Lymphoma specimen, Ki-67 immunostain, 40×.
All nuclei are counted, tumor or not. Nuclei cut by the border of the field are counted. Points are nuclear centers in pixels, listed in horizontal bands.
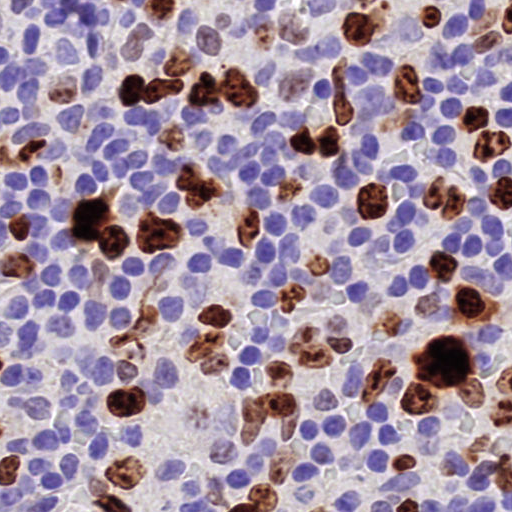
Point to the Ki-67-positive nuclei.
(135, 42), (159, 8), (178, 62), (207, 40), (222, 20), (265, 34), (293, 27), (357, 28), (430, 17), (484, 22)
(486, 41), (507, 18), (62, 92), (130, 89), (161, 88), (203, 90), (237, 87), (295, 83), (341, 95), (406, 84)
(475, 118), (30, 148), (172, 137), (188, 175), (289, 188), (303, 142), (328, 141), (490, 145), (19, 226), (88, 218)
(113, 241), (156, 232), (202, 192), (247, 227), (372, 199), (434, 193), (452, 203), (501, 193), (16, 265), (98, 269)
(214, 315), (290, 296), (318, 265), (426, 304), (442, 266), (468, 300), (126, 370), (136, 328), (204, 344), (214, 363)
(277, 370), (295, 347), (307, 334), (316, 357), (337, 322), (339, 343), (377, 377), (388, 322), (442, 362), (505, 381)
(125, 400), (248, 432), (252, 411), (277, 403), (288, 426), (324, 399), (416, 399), (471, 393), (479, 444), (501, 412)
(8, 469), (97, 486), (113, 503), (125, 471), (223, 450), (241, 507), (264, 496), (282, 464), (403, 462), (407, 505)
(504, 472)
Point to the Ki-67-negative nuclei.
(3, 55), (20, 5), (29, 38), (55, 16), (66, 52), (69, 4), (87, 13), (90, 43), (103, 17), (127, 19)
(137, 2), (186, 19), (257, 19), (264, 4), (306, 53), (321, 6), (329, 47), (410, 28), (439, 58), (455, 27)
(461, 53), (476, 8), (493, 57), (9, 75), (9, 114), (27, 90), (35, 66), (70, 118), (92, 76), (134, 116)
(153, 123), (193, 115), (261, 123), (265, 72), (290, 119), (321, 87), (355, 76), (369, 97), (378, 64), (426, 102)
(432, 85), (450, 107), (456, 85), (484, 78), (503, 117), (506, 92), (15, 180), (29, 132), (38, 175), (53, 149)
(84, 183), (99, 136), (99, 169), (114, 147), (119, 166), (139, 156), (140, 179), (163, 165), (202, 140), (219, 169)
(227, 145), (244, 154), (249, 171), (273, 175), (274, 141), (345, 177), (361, 162), (368, 144), (403, 173), (413, 132)
(443, 134), (446, 156), (477, 174), (500, 167), (2, 231), (9, 209), (37, 223), (38, 197), (38, 251), (60, 239)
(61, 209), (153, 193), (168, 201), (197, 227), (258, 196), (264, 250), (275, 224), (288, 246), (302, 215), (323, 195)
(358, 235), (381, 243), (393, 225), (403, 240), (406, 210), (450, 241), (464, 224), (471, 245), (476, 204), (491, 226)
(494, 247), (16, 307), (42, 297), (50, 274), (67, 300), (78, 276), (93, 314), (119, 288), (119, 316), (132, 265)
(162, 261), (169, 308), (198, 262), (230, 256), (252, 272), (263, 298), (277, 274), (341, 268), (357, 291), (397, 286)
(418, 275), (480, 278), (504, 267), (4, 334), (11, 373), (27, 335), (32, 374), (60, 324), (67, 379), (102, 371)
(165, 372), (190, 333), (239, 377), (249, 355), (258, 333), (277, 342), (353, 379), (483, 359), (488, 332), (17, 445)
(37, 408), (45, 440), (63, 431), (69, 401), (83, 418), (98, 446), (131, 435), (265, 446), (308, 428), (334, 424)
(359, 433), (377, 411), (388, 434), (394, 387), (428, 426), (10, 496), (26, 484), (38, 466), (44, 504), (52, 480)
(69, 465), (173, 469), (192, 486), (197, 506), (237, 478), (254, 464), (303, 470), (304, 492), (321, 452), (348, 500)
(377, 460), (380, 506), (400, 482), (431, 506), (455, 461), (458, 503), (480, 475), (483, 504), (507, 501)
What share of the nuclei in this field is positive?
31%: 81 of 260.